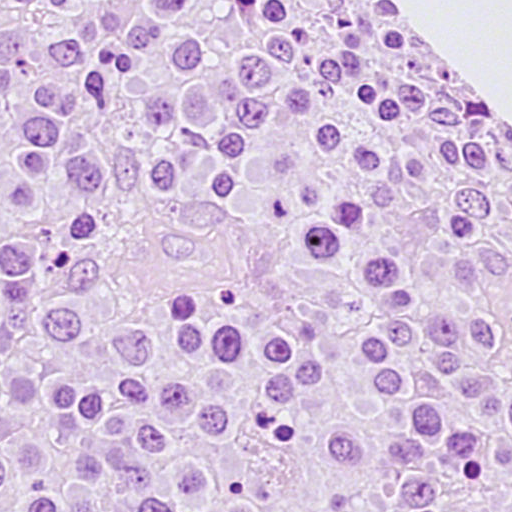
Tissue section, hematoxylin and eosin, high power.
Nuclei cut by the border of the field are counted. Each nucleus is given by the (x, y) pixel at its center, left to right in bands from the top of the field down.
The field holds 113 nuclei.
Nuclei:
(57, 1); (64, 51); (88, 31); (104, 55); (109, 20); (122, 62); (138, 36); (153, 31); (169, 3); (186, 54)
(245, 1); (273, 10); (279, 48); (299, 35); (343, 23); (349, 61); (351, 40); (387, 6); (392, 38); (3, 77)
(43, 95); (67, 104); (94, 86); (158, 111); (194, 102); (227, 89); (250, 111); (253, 71); (297, 100); (325, 89)
(329, 69); (365, 93); (387, 109); (410, 64); (410, 96); (442, 72); (443, 116); (475, 108); (32, 161); (40, 131)
(82, 173); (123, 171); (162, 174); (197, 139); (221, 184); (230, 144); (327, 136); (365, 157); (413, 167); (448, 151)
(473, 154); (21, 194); (81, 225); (176, 245); (277, 208); (308, 195); (320, 241); (347, 212); (382, 194); (459, 225)
(471, 202); (13, 260); (13, 290); (15, 317); (60, 259); (81, 274); (181, 306); (226, 296); (380, 271); (399, 297)
(462, 270); (493, 261); (61, 323); (129, 347); (188, 337); (225, 343); (276, 349); (306, 330); (307, 372); (373, 349)
(387, 381); (398, 332); (441, 330); (446, 361); (481, 331); (22, 388); (63, 396); (66, 423); (89, 404); (114, 424)
(132, 389); (149, 438); (173, 395); (212, 418); (263, 419); (279, 388); (283, 432); (425, 419); (461, 443); (470, 387)
(491, 404); (0, 473); (36, 484); (42, 505); (87, 466); (152, 505); (191, 481); (235, 487); (337, 501); (341, 449)
(402, 449); (417, 493); (471, 469)